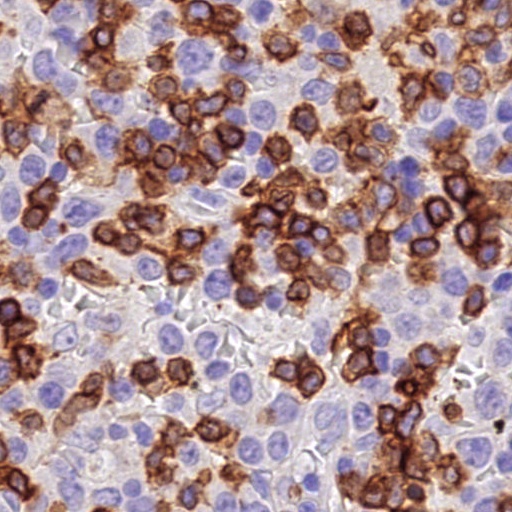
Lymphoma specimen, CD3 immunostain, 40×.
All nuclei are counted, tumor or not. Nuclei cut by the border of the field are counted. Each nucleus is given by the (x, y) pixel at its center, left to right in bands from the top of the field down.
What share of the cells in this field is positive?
48% (106 positive).
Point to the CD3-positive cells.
(45, 4); (94, 59); (103, 37); (108, 9); (155, 62); (198, 10); (227, 15); (238, 51); (279, 44); (336, 60)
(355, 22); (390, 38); (394, 59); (413, 18); (415, 37); (427, 22); (428, 49); (458, 17); (478, 36); (117, 78)
(165, 87); (182, 111); (194, 126); (211, 104); (235, 87); (305, 121); (350, 98); (411, 92); (13, 134); (73, 153)
(139, 145); (151, 185); (163, 156); (184, 139); (199, 167); (212, 150); (229, 135); (279, 149); (287, 177); (341, 141)
(362, 152); (448, 144); (456, 162); (458, 187); (35, 216); (43, 193); (104, 233); (129, 242); (150, 220); (190, 237)
(265, 217); (281, 199); (299, 224); (316, 196); (319, 233); (333, 252); (347, 218); (377, 244); (383, 195); (424, 246)
(437, 211); (467, 232); (478, 208); (488, 252); (7, 309); (20, 273); (84, 270); (182, 272); (240, 263); (245, 294)
(287, 257); (298, 289); (422, 272); (474, 301); (19, 327); (28, 360); (92, 382); (144, 371); (177, 369); (285, 371)
(309, 383); (359, 361); (360, 337); (425, 355); (81, 403); (170, 435); (209, 429); (387, 414); (408, 386); (408, 418)
(426, 445); (452, 410); (1, 451); (4, 472); (18, 483); (57, 506); (154, 459); (164, 476); (190, 498); (204, 476)
(233, 475); (374, 498); (395, 495); (411, 465); (415, 491); (451, 474)